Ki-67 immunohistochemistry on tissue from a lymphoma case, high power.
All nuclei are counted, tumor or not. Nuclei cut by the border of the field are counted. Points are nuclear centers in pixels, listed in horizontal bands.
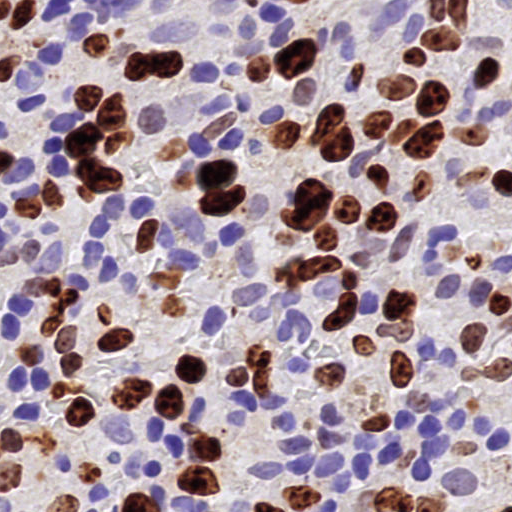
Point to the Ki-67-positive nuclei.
(4, 7); (22, 13); (38, 41); (96, 44); (249, 47); (251, 2); (295, 57); (297, 1); (414, 56); (437, 9)
(440, 38); (457, 11); (485, 42); (8, 65); (87, 96); (111, 111); (151, 64); (151, 118); (184, 106); (219, 124)
(259, 68); (304, 90); (327, 120); (357, 72); (377, 123); (396, 86); (431, 97); (486, 71); (4, 159); (82, 140)
(97, 175); (117, 139); (171, 148); (183, 180); (215, 173); (286, 133); (338, 145); (378, 175); (402, 129); (421, 185)
(424, 140); (472, 134); (474, 175); (502, 181); (9, 255); (27, 207); (30, 249); (51, 193); (84, 193); (152, 235)
(222, 200); (256, 206); (284, 238); (307, 205); (325, 237); (347, 209); (381, 216); (402, 242); (453, 252); (32, 286)
(51, 286); (65, 300); (104, 313); (165, 278); (172, 305); (288, 272); (317, 266); (341, 311); (348, 279); (398, 304)
(473, 260); (479, 290); (499, 303); (29, 353); (50, 324); (65, 338); (70, 363); (114, 339); (190, 368); (237, 375)
(252, 355); (262, 375); (330, 374); (362, 344); (395, 330); (400, 369); (469, 372); (471, 336); (498, 369); (506, 323)
(10, 440); (45, 442); (59, 389); (79, 411); (131, 391); (168, 401); (188, 427); (205, 447); (328, 437); (376, 422)
(417, 400); (463, 447); (471, 404); (9, 475); (63, 504); (88, 472); (139, 503); (198, 480); (266, 507); (300, 496)
(365, 501); (392, 500); (406, 458); (429, 504); (459, 481); (506, 509)
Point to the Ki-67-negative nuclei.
(51, 52); (55, 9); (78, 26); (101, 11); (115, 2); (159, 31); (160, 5); (182, 31); (218, 28); (223, 6)
(247, 26); (271, 12); (280, 32); (321, 36); (340, 30); (347, 47); (390, 12); (412, 28); (504, 3); (29, 77)
(30, 101); (61, 122); (67, 93); (78, 114); (204, 71); (216, 104); (232, 68); (242, 101); (272, 114); (347, 84)
(463, 115); (468, 94); (484, 114); (500, 106); (3, 129); (18, 170); (25, 190); (51, 144); (57, 165); (184, 166)
(198, 144); (231, 138); (254, 145); (363, 158); (452, 167); (2, 209); (3, 238); (48, 227); (91, 254); (98, 226)
(113, 205); (140, 205); (186, 220); (209, 248); (230, 233); (428, 255); (440, 233); (477, 197); (19, 305); (51, 257)
(77, 281); (107, 268); (128, 281); (182, 259); (213, 319); (245, 258); (247, 294); (259, 313); (290, 298); (326, 287)
(368, 302); (433, 268); (448, 285); (502, 263); (9, 326); (17, 379); (39, 379); (283, 331); (297, 364); (299, 323)
(426, 346); (447, 357); (27, 410); (117, 427); (154, 428); (173, 444); (196, 409); (237, 418); (244, 398); (272, 401)
(284, 420); (294, 444); (330, 414); (365, 441); (390, 436); (403, 419); (428, 425); (434, 446); (443, 401); (456, 419)
(481, 424); (498, 438); (4, 504); (61, 462); (97, 492); (113, 456); (114, 508); (134, 463); (151, 468); (157, 492)
(183, 502); (200, 506); (240, 506); (266, 469); (300, 464); (328, 463); (328, 505); (341, 481); (361, 464); (389, 453)
(421, 469)
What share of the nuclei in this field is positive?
49%: 116 of 237.